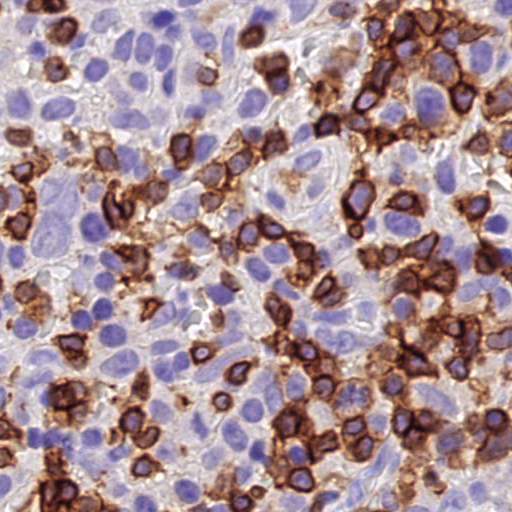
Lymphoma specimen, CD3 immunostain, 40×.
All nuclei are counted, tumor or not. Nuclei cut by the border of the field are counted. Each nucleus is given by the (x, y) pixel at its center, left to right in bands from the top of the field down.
49% of the counted nuclei are positive (101 positive).
Positive:
(36, 4), (55, 3), (66, 30), (252, 36), (270, 63), (341, 9), (374, 27), (389, 4), (401, 25), (406, 48)
(427, 21), (450, 39), (471, 30), (55, 68), (206, 75), (279, 82), (326, 123), (355, 121), (365, 100), (382, 74)
(443, 64), (462, 95), (499, 99), (18, 136), (23, 170), (105, 158), (180, 145), (211, 175), (237, 164), (251, 132)
(275, 143), (378, 136), (478, 144), (504, 138), (2, 197), (18, 224), (111, 210), (127, 208), (157, 192), (210, 201)
(226, 248), (248, 233), (272, 229), (304, 251), (355, 230), (359, 197), (390, 253), (402, 201), (422, 246), (477, 206)
(24, 292), (38, 308), (135, 258), (149, 308), (182, 269), (277, 310), (304, 269), (322, 259), (322, 287), (331, 298)
(369, 257), (406, 281), (440, 280), (484, 264), (71, 342), (201, 353), (238, 371), (308, 350), (327, 364), (393, 383)
(413, 361), (454, 328), (458, 368), (473, 338), (500, 339), (7, 429), (68, 394), (131, 420), (147, 437), (222, 401)
(287, 422), (321, 444), (322, 386), (352, 398), (353, 426), (363, 447), (403, 420), (413, 438), (423, 418), (450, 442)
(495, 420), (496, 445), (5, 457), (47, 491), (66, 491), (86, 503), (144, 464), (240, 503), (300, 478), (325, 495)
(432, 480)